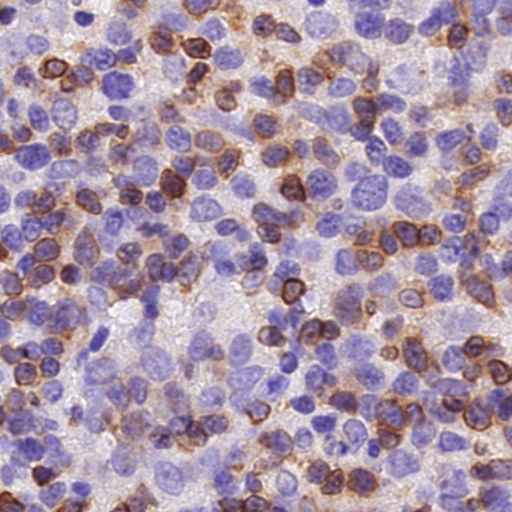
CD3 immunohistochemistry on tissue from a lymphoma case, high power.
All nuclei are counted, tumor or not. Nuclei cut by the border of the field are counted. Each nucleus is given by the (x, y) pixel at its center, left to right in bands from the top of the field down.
41% of the counted nuclei are positive (105 positive).
Positive:
(126, 10), (127, 55), (139, 3), (164, 42), (197, 47), (199, 5), (263, 25), (287, 32), (456, 37), (55, 67)
(81, 75), (169, 112), (189, 95), (196, 72), (224, 100), (233, 85), (265, 124), (283, 86), (364, 108), (370, 83)
(503, 80), (503, 110), (6, 143), (22, 133), (60, 144), (87, 140), (105, 128), (122, 131), (171, 183), (209, 140)
(227, 162), (276, 154), (292, 188), (324, 152), (361, 130), (473, 155), (474, 175), (34, 200), (46, 249), (57, 221)
(86, 248), (88, 201), (128, 251), (129, 196), (268, 232), (364, 237), (388, 242), (405, 232), (431, 233), (476, 240)
(12, 285), (14, 309), (41, 275), (70, 273), (153, 265), (168, 272), (192, 267), (292, 290), (370, 259), (370, 306)
(410, 298), (480, 289), (9, 354), (24, 373), (30, 350), (49, 366), (51, 346), (271, 336), (310, 331), (330, 329)
(390, 352), (392, 327), (414, 353), (472, 372), (473, 346), (494, 350), (500, 371), (15, 398), (33, 399), (76, 412)
(134, 424), (161, 437), (196, 431), (217, 423), (259, 411), (277, 441), (342, 400), (389, 413), (390, 439), (415, 412)
(455, 400), (476, 416), (506, 408), (9, 502), (43, 473), (74, 505), (135, 501), (229, 504), (252, 483), (255, 504)
(318, 470), (334, 482), (362, 481), (481, 471), (502, 467)